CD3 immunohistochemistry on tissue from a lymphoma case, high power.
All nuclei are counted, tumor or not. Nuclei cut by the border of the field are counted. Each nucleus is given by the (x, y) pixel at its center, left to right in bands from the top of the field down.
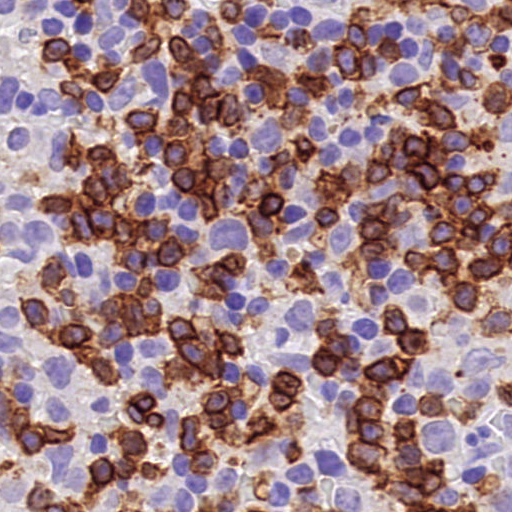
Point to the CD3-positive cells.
(56, 49); (139, 7); (146, 49); (174, 7); (179, 49); (215, 36); (229, 9); (346, 60); (356, 35); (389, 49)
(458, 13); (70, 89); (105, 80); (140, 118); (179, 125); (181, 102); (203, 86); (205, 112); (228, 109); (313, 83)
(367, 66); (406, 94); (442, 115); (494, 97); (94, 189); (100, 152); (108, 176); (174, 154); (183, 178); (218, 167)
(281, 157); (287, 177); (304, 147); (329, 185); (377, 171); (387, 150); (399, 161); (415, 145); (426, 173); (453, 183)
(454, 140); (475, 185); (489, 178); (56, 203); (81, 225); (101, 219); (122, 231); (156, 229); (169, 253); (209, 206)
(259, 224); (271, 203); (325, 216); (371, 248); (373, 228); (395, 211); (443, 232); (461, 204); (469, 231); (477, 216)
(486, 232); (501, 243); (35, 312); (51, 275); (67, 296); (109, 308); (133, 317); (135, 260); (145, 286); (151, 306)
(223, 277); (413, 259); (445, 260); (465, 296); (484, 267); (73, 336); (104, 372); (109, 334); (181, 328); (190, 352)
(213, 365); (230, 343); (286, 383); (324, 328); (324, 363); (336, 348); (381, 370); (393, 321); (400, 365); (412, 340)
(498, 321); (19, 420); (31, 440); (56, 434); (132, 442); (134, 413); (145, 402); (154, 419); (188, 433); (217, 401)
(217, 419); (278, 400); (368, 406); (369, 430); (404, 428); (430, 405); (38, 498); (55, 509); (101, 471); (125, 467)
(148, 469); (204, 461); (366, 454); (405, 491); (410, 455); (431, 482)
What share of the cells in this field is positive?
45% (116 positive).